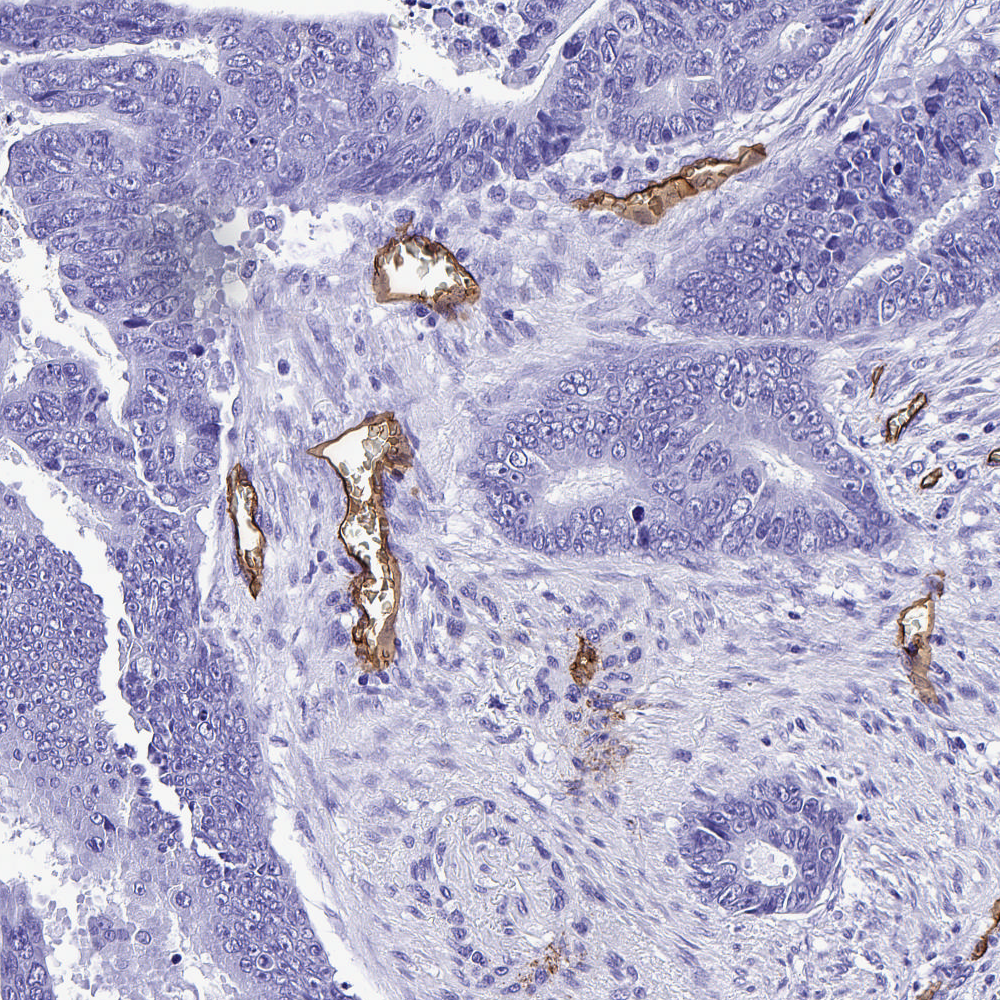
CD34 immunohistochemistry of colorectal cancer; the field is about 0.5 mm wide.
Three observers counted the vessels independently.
Vessel count, median: 9
Range across observers: 9 to 12
Microvessel density: about 40 per mm²